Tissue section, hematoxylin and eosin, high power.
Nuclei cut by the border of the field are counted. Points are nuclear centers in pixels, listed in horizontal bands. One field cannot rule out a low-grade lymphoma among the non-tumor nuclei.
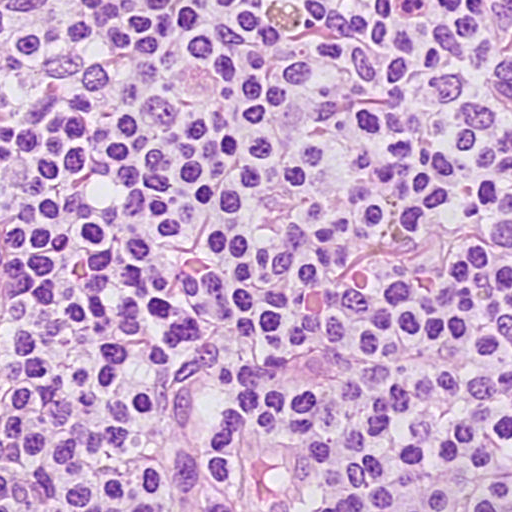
None of the 277 nuclei belongs to large-cell lymphoma.
Tumor nuclei:
None.
Non-tumor nuclei:
(12, 62) (24, 4) (28, 44) (50, 35) (63, 62) (78, 30) (91, 2) (105, 13) (117, 37) (128, 4)
(138, 23) (146, 44) (156, 3) (162, 24) (167, 59) (186, 17) (199, 3) (199, 46) (224, 2) (227, 35)
(247, 20) (252, 2) (254, 59) (268, 34) (283, 15) (308, 22) (314, 8) (314, 33) (329, 50) (345, 23)
(377, 32) (381, 7) (402, 41) (410, 4) (421, 28) (430, 56) (447, 40) (449, 3) (464, 25) (473, 4)
(481, 50) (2, 98) (41, 108) (50, 88) (54, 124) (74, 126) (79, 103) (94, 77) (126, 125) (129, 94)
(159, 110) (218, 121) (224, 66) (226, 92) (251, 87) (253, 113) (274, 95) (295, 72) (323, 91) (325, 110)
(339, 124) (357, 88) (362, 64) (366, 120) (393, 123) (394, 96) (396, 69) (413, 123) (447, 86) (476, 115)
(504, 77) (3, 153) (5, 133) (26, 140) (35, 185) (47, 168) (53, 145) (73, 159) (98, 135) (99, 167)
(116, 150) (127, 174) (139, 142) (155, 181) (156, 159) (172, 137) (186, 150) (190, 171) (195, 129) (209, 149)
(215, 167) (227, 144) (248, 176) (260, 147) (294, 175) (312, 155) (318, 130) (362, 160) (384, 172) (399, 148)
(400, 188) (402, 169) (420, 181) (423, 157) (440, 164) (465, 139) (485, 157) (503, 163) (504, 141) (15, 237)
(26, 212) (39, 237) (48, 208) (59, 242) (71, 201) (83, 211) (91, 232) (108, 214) (134, 202) (137, 248)
(157, 206) (167, 227) (171, 199) (185, 211) (202, 193) (216, 241) (229, 201) (237, 245) (294, 235) (313, 210)
(323, 234) (339, 255) (340, 224) (358, 193) (372, 214) (410, 217) (436, 197) (471, 209) (486, 192) (502, 233)
(505, 203) (14, 267) (17, 309) (20, 285) (39, 264) (43, 292) (68, 292) (75, 311) (79, 268) (95, 306)
(96, 282) (99, 259) (127, 308) (133, 278) (158, 282) (158, 307) (189, 285) (195, 264) (212, 309) (213, 286)
(241, 271) (241, 299) (261, 256) (275, 298) (281, 262) (298, 298) (306, 273) (313, 302) (322, 256) (330, 298)
(353, 300) (359, 278) (381, 319) (396, 292) (398, 269) (425, 282) (426, 305) (445, 296) (459, 270) (464, 299)
(476, 256) (480, 279) (485, 292) (492, 309) (503, 278) (508, 298) (13, 369) (23, 342) (34, 367) (51, 330)
(79, 376) (101, 324) (106, 374) (113, 352) (128, 326) (157, 355) (181, 331) (187, 369) (207, 353) (224, 375)
(244, 326) (253, 375) (268, 320) (273, 340) (274, 362) (303, 328) (334, 329) (367, 342) (375, 373) (388, 348)
(408, 322) (433, 327) (446, 381) (456, 326) (486, 345) (505, 326) (506, 379) (12, 426) (20, 397) (33, 443)
(49, 389) (59, 411) (78, 431) (86, 399) (93, 441) (115, 435) (118, 410) (141, 402) (160, 388) (182, 404)
(221, 438) (232, 419) (247, 399) (265, 420) (274, 400) (300, 425) (302, 402) (351, 390) (354, 440) (377, 423)
(380, 404) (398, 398) (420, 429) (422, 387) (462, 432) (479, 412) (480, 387) (503, 427) (2, 487) (2, 508)
(11, 451) (18, 493) (27, 504) (44, 481) (64, 450) (72, 467) (77, 495) (112, 488) (143, 507) (149, 480)
(185, 470) (217, 468) (217, 507) (300, 467) (318, 450) (331, 477) (347, 504) (356, 474) (371, 465) (380, 497)
(404, 478) (410, 453) (436, 499) (447, 450) (479, 457) (484, 506) (498, 488)